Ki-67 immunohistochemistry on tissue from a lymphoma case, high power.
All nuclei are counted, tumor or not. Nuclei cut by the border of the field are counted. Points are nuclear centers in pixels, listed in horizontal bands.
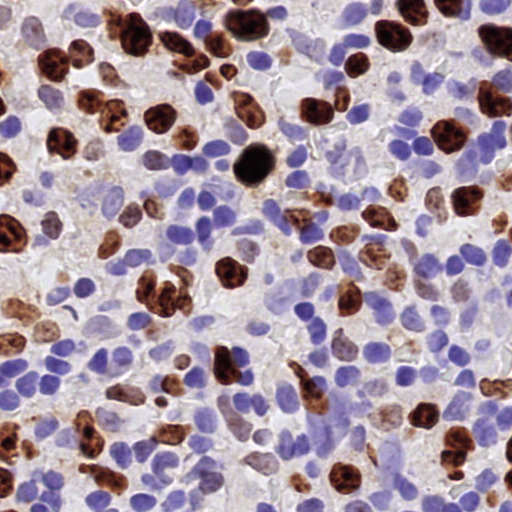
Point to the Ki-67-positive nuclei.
(4, 15); (32, 32); (80, 53); (112, 21); (135, 34); (176, 42); (192, 63); (210, 8); (217, 44); (241, 1)
(246, 23); (392, 34); (412, 10); (448, 6); (497, 38); (1, 107); (53, 64); (89, 100); (108, 74); (113, 115)
(160, 117); (213, 78); (228, 71); (247, 108); (316, 110); (341, 97); (356, 64); (492, 100); (5, 168); (61, 142)
(93, 149); (156, 160); (185, 138); (234, 130); (253, 164); (398, 188); (454, 129); (504, 180); (11, 235); (52, 225)
(109, 243); (130, 216); (150, 207); (247, 249); (298, 216); (321, 199); (344, 233); (374, 255); (380, 217); (409, 249)
(436, 204); (466, 199); (499, 222); (21, 310); (156, 293); (181, 273); (184, 304); (230, 272); (321, 256); (349, 299)
(395, 276); (426, 289); (460, 289); (11, 343); (45, 331); (155, 330); (182, 360); (224, 365); (343, 345); (8, 442)
(81, 419); (90, 441); (125, 393); (160, 400); (169, 433); (172, 384); (234, 419); (309, 390); (386, 416); (423, 414)
(459, 438); (495, 386); (6, 481); (29, 449); (104, 475); (262, 461); (299, 482); (344, 477); (357, 506); (371, 452)
(452, 457); (455, 474); (492, 499); (508, 450); (508, 478)
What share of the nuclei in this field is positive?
36% (95 positive).